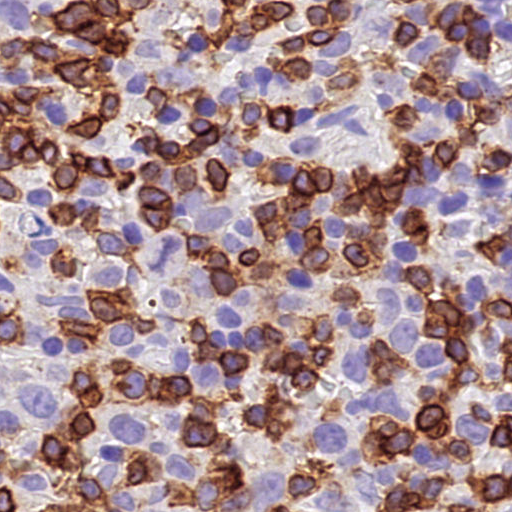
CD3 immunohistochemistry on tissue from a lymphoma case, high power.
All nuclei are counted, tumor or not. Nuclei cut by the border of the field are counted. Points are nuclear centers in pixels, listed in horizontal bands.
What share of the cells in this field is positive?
47% (112 positive).
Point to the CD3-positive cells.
(12, 47); (44, 50); (73, 16); (92, 32); (105, 7); (258, 20); (276, 9); (294, 43); (315, 15); (320, 37)
(337, 9); (405, 34); (445, 59); (448, 14); (457, 30); (479, 25); (479, 46); (3, 108); (21, 109); (26, 93)
(73, 70); (85, 126); (109, 104); (155, 95); (199, 125); (204, 107); (279, 119); (299, 67); (342, 81); (402, 115)
(426, 84); (469, 90); (484, 114); (4, 160); (5, 188); (16, 141); (30, 151); (48, 150); (64, 175); (78, 160)
(98, 164); (124, 179); (149, 170); (168, 148); (184, 175); (208, 137); (216, 173); (303, 182); (322, 177); (411, 174)
(445, 151); (467, 136); (496, 160); (62, 213); (152, 196); (153, 216); (196, 244); (265, 214); (311, 235); (355, 254)
(381, 193); (412, 220); (491, 245); (61, 264); (102, 308); (217, 259); (222, 280); (249, 256); (314, 257); (344, 294)
(417, 276); (447, 311); (499, 308); (7, 328); (79, 328); (80, 380); (120, 365); (141, 324); (197, 333); (232, 362)
(271, 334); (291, 361); (304, 378); (321, 355); (438, 331); (457, 349); (507, 346); (508, 370); (82, 423); (90, 397)
(134, 384); (178, 386); (200, 411); (200, 432); (257, 415); (387, 428); (397, 443); (426, 393); (429, 416); (436, 431)
(501, 433); (5, 500); (53, 449); (137, 472); (235, 502); (299, 484); (394, 495); (409, 499); (433, 488); (459, 448)
(459, 508); (494, 488)